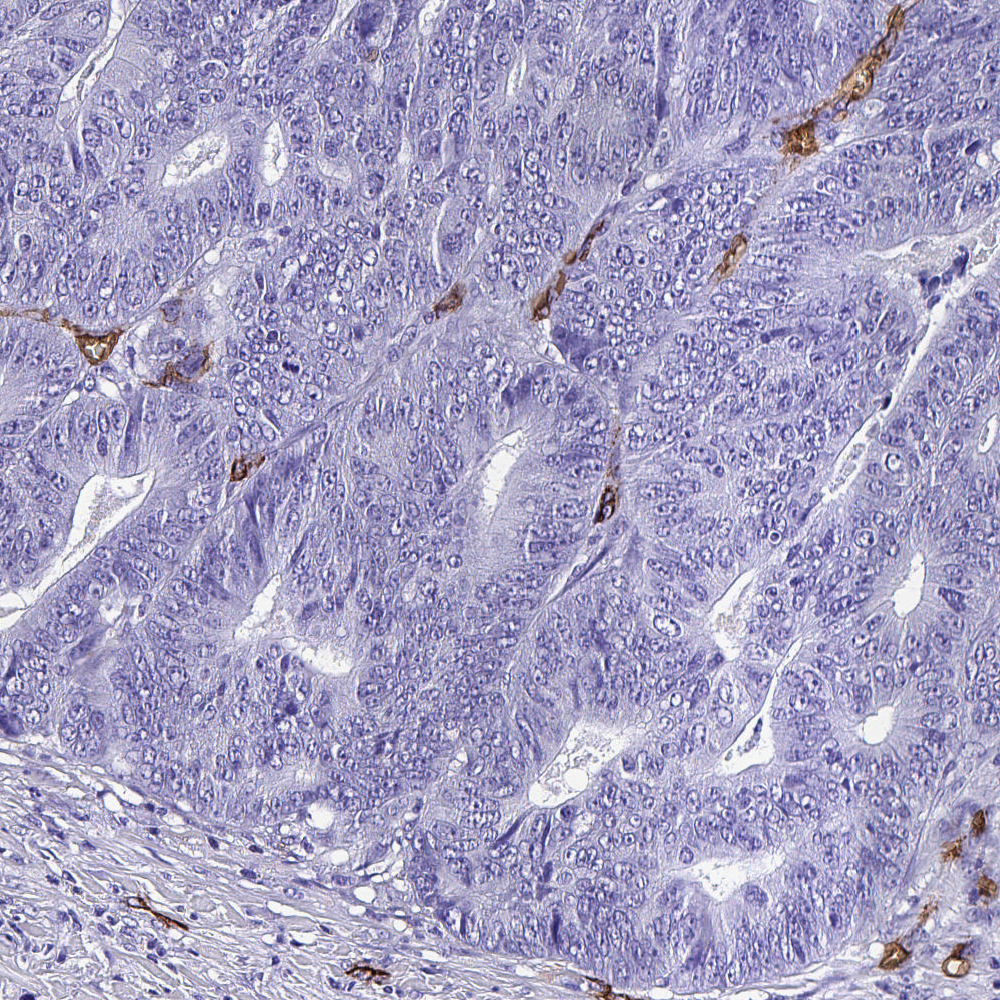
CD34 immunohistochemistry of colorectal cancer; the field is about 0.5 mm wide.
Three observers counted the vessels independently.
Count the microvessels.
About 18 (median of the three counts; range 9 to 18).
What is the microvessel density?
About 70 per mm².